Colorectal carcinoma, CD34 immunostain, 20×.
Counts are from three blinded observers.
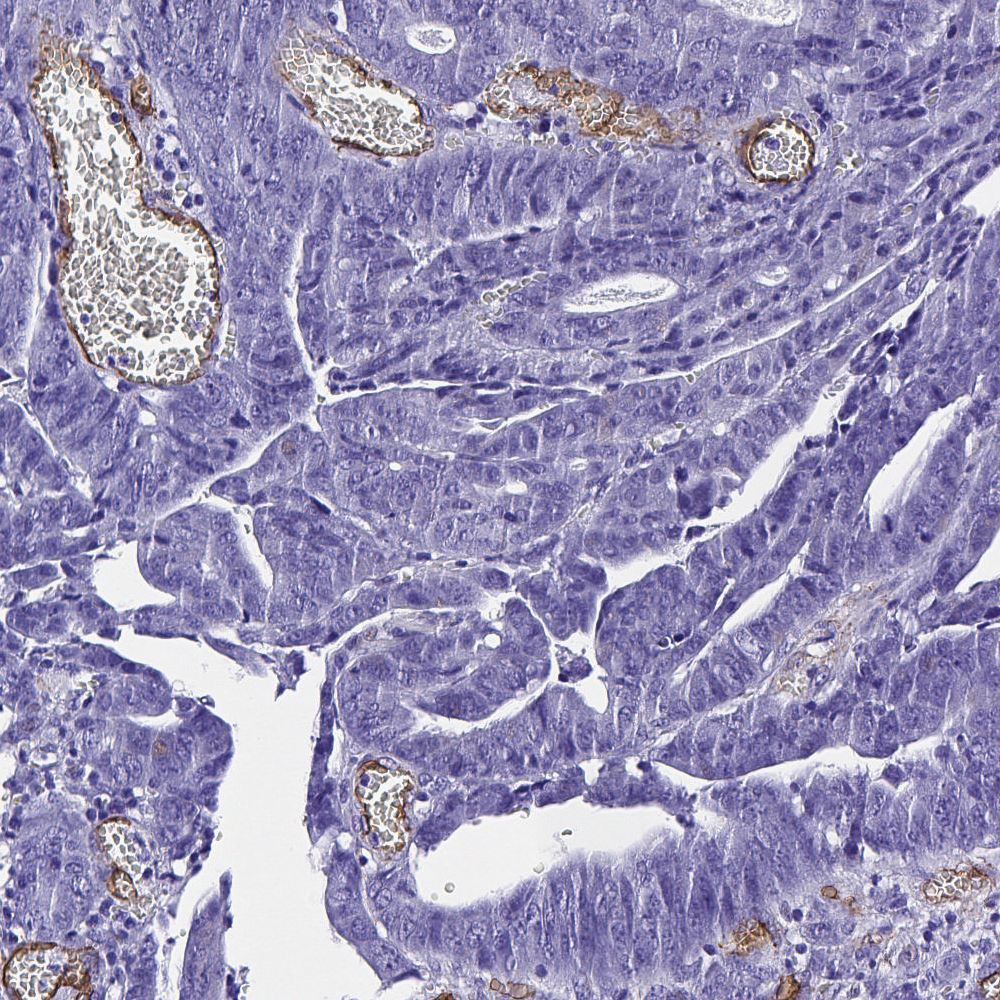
The field holds about 12 CD34-positive vessels, or roughly 50 per mm². The observers' counts ran from 11 to 16.